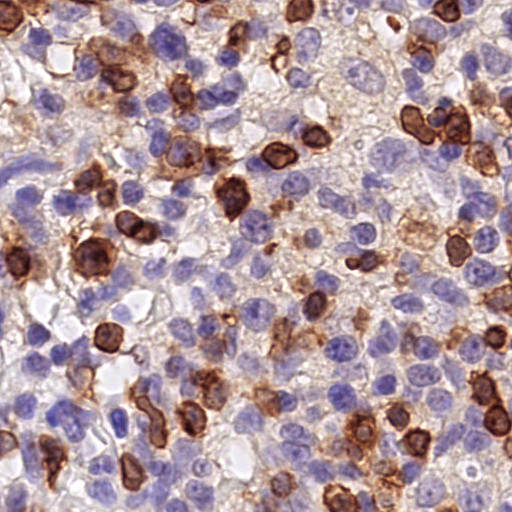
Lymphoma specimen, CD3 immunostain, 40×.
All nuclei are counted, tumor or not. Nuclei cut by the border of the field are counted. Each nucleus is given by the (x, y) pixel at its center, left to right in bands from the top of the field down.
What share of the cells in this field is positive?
28% (46 positive).
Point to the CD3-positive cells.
(8, 15); (237, 31); (282, 44); (298, 10); (392, 23); (447, 10); (118, 78); (129, 105); (181, 91); (416, 125)
(436, 117); (458, 125); (87, 178); (183, 151); (209, 167); (279, 154); (315, 137); (481, 158); (106, 192); (127, 221)
(145, 232); (233, 196); (457, 249); (18, 261); (95, 256); (314, 305); (351, 262); (369, 259); (108, 336); (495, 337)
(6, 442); (153, 420); (191, 417); (214, 396); (266, 401); (363, 431); (397, 416); (416, 440); (483, 386); (496, 420)
(508, 447); (51, 456); (131, 472); (283, 483); (343, 503); (364, 501)